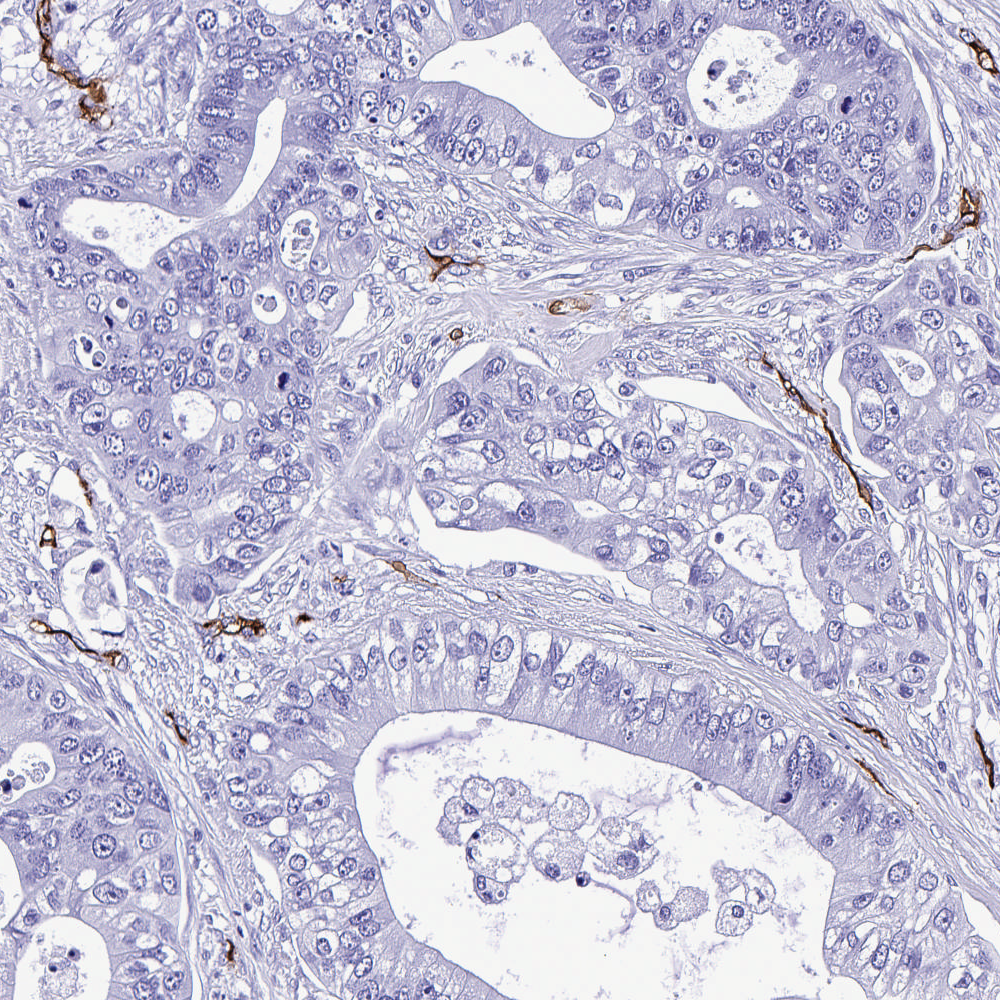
Colorectal carcinoma, CD34 immunostain, 20×.
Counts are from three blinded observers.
Vessel count, median: 18
Range across observers: 14 to 22
Microvessel density: about 70 per mm²